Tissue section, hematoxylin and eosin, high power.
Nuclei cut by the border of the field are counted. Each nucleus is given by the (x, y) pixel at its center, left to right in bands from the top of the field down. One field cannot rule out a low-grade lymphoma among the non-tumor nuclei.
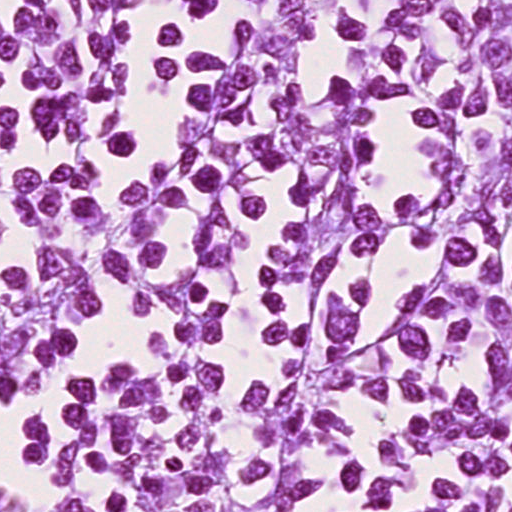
Diffuse large B-cell lymphoma.
153 of 157 nuclei (97%) belong to lymphoma cells.
Tumor nuclei:
(8, 48) (36, 3) (36, 26) (67, 61) (76, 8) (98, 5) (100, 44) (118, 5) (121, 31) (168, 35)
(200, 7) (203, 62) (243, 32) (277, 46) (290, 7) (306, 32) (351, 29) (393, 57) (396, 17) (410, 30)
(418, 6) (454, 21) (482, 16) (495, 53) (503, 16) (8, 117) (29, 80) (44, 110) (50, 77) (99, 93)
(109, 123) (119, 77) (165, 68) (199, 97) (223, 93) (243, 77) (280, 108) (339, 90) (361, 116) (385, 88)
(425, 118) (429, 67) (450, 98) (473, 104) (502, 88) (7, 139) (26, 180) (50, 130) (60, 173) (71, 130)
(78, 182) (88, 169) (120, 144) (158, 173) (187, 158) (206, 178) (271, 159) (301, 190) (329, 158) (363, 150)
(505, 152) (23, 208) (49, 205) (84, 207) (133, 193) (152, 254) (171, 197) (253, 206) (294, 232) (347, 203)
(364, 244) (366, 218) (403, 206) (422, 237) (459, 252) (482, 216) (506, 193) (15, 278) (47, 263) (86, 302)
(116, 265) (141, 304) (169, 300) (197, 292) (215, 310) (216, 257) (267, 276) (272, 302) (359, 291) (412, 299)
(434, 307) (467, 295) (490, 272) (498, 312) (13, 345) (43, 353) (63, 341) (117, 376) (175, 372) (183, 331)
(210, 377) (211, 331) (275, 332) (289, 368) (299, 335) (331, 354) (341, 325) (413, 342) (458, 330) (496, 360)
(6, 386) (34, 439) (79, 422) (81, 389) (120, 432) (131, 397) (148, 387) (157, 414) (188, 437) (190, 398)
(215, 414) (255, 397) (265, 434) (286, 395) (293, 422) (323, 419) (376, 389) (410, 390) (418, 425) (421, 447)
(441, 419) (465, 401) (478, 426) (499, 430) (65, 464) (73, 505) (95, 461) (116, 502) (129, 466) (152, 485)
(173, 464) (197, 483) (200, 506) (254, 471) (303, 489) (351, 475) (378, 494) (387, 452) (445, 489) (469, 464)
(470, 507) (493, 498) (495, 465)
Non-tumor nuclei:
(236, 112) (291, 93) (203, 234) (325, 266)